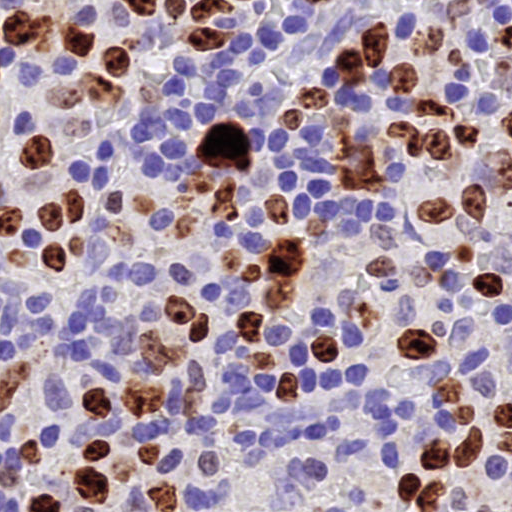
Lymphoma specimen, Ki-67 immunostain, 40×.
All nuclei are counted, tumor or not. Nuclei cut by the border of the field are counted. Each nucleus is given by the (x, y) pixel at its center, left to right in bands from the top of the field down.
Positive:
(17, 27); (77, 39); (87, 13); (115, 59); (120, 15); (142, 6); (175, 6); (206, 38); (208, 9); (375, 43)
(426, 40); (455, 58); (458, 8); (506, 37); (64, 96); (77, 126); (100, 87); (148, 92); (292, 117); (313, 98)
(350, 66); (402, 77); (431, 108); (507, 122); (36, 151); (201, 186); (224, 146); (225, 189); (356, 165); (407, 134)
(438, 143); (501, 168); (9, 220); (49, 215); (53, 254); (74, 206); (76, 245); (113, 201); (143, 203); (183, 226)
(184, 202); (223, 210); (276, 207); (317, 226); (382, 236); (434, 209); (463, 252); (473, 201); (17, 256); (178, 309)
(230, 259); (251, 273); (280, 294); (286, 257); (381, 266); (420, 275); (487, 284); (12, 381); (124, 338); (152, 353)
(177, 353); (194, 374); (199, 327); (249, 326); (262, 361); (324, 348); (414, 344); (56, 392); (95, 402); (142, 397)
(191, 402); (278, 384); (448, 388); (463, 414); (503, 414); (505, 440); (8, 478); (30, 452); (44, 503); (91, 485)
(95, 450); (123, 468); (148, 453); (163, 497); (208, 462); (408, 487); (430, 495); (435, 453); (468, 448)
38% of the counted nuclei are positive (89 positive).